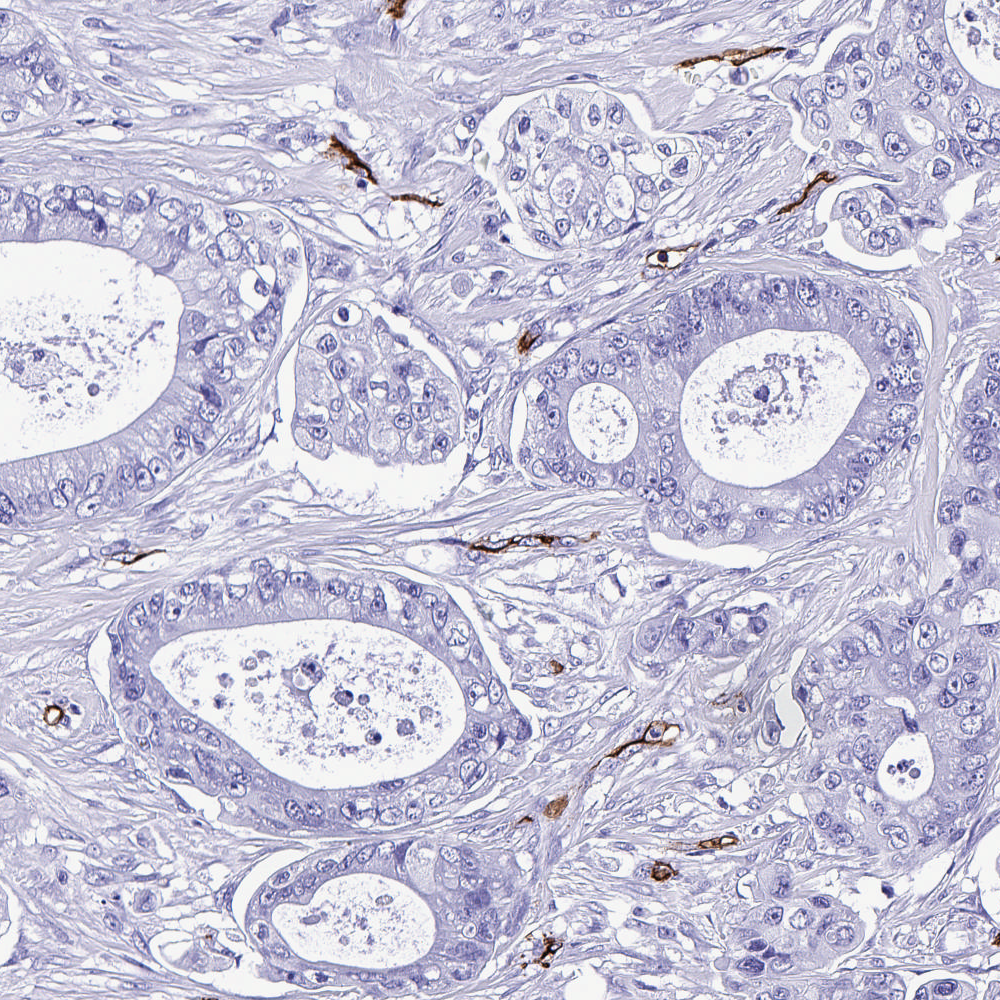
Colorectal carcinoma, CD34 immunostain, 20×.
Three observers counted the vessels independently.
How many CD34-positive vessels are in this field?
About 16 (median of the three counts; range 14 to 17).
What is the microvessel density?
About 60 per mm².